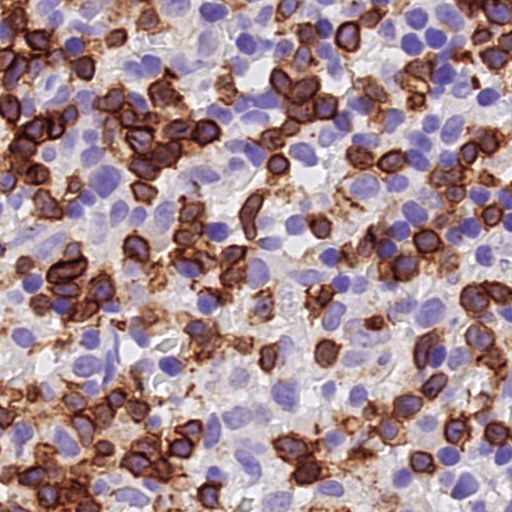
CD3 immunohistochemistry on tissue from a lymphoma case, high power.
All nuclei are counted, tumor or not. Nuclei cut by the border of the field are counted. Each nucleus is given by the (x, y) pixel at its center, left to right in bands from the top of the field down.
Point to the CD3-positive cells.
(5, 57); (17, 18); (36, 39); (56, 58); (116, 37); (147, 19); (287, 7); (301, 58); (306, 33); (347, 36)
(370, 18); (469, 5); (480, 36); (494, 57); (496, 11); (506, 41); (9, 107); (14, 72); (33, 127); (35, 66)
(54, 125); (70, 114); (82, 67); (110, 100); (126, 117); (163, 93); (279, 80); (289, 127); (302, 111); (304, 88)
(325, 107); (375, 92); (418, 69); (418, 99); (6, 180); (23, 145); (36, 174); (74, 186); (109, 130); (140, 139)
(141, 168); (142, 191); (165, 154); (177, 129); (206, 131); (272, 138); (277, 163); (359, 157); (390, 161); (446, 176)
(468, 151); (486, 178); (488, 144); (1, 249); (46, 204); (136, 247); (189, 212); (189, 234); (231, 254); (249, 213)
(321, 227); (349, 254); (365, 246); (385, 247); (425, 240); (440, 221); (455, 193); (491, 215); (23, 264); (39, 303)
(65, 269); (65, 289); (84, 310); (101, 290); (186, 266); (231, 276); (262, 307); (324, 295); (405, 266); (447, 261)
(472, 299); (495, 289); (194, 327); (243, 344); (267, 357); (326, 351); (373, 322); (424, 347); (478, 337); (493, 358)
(5, 416); (74, 400); (83, 428); (103, 415); (103, 447); (116, 397); (137, 409); (145, 447); (180, 447); (189, 430)
(292, 446); (387, 428); (407, 404); (434, 384); (454, 429); (496, 432); (15, 506); (41, 465); (47, 494); (88, 506)
(136, 462); (162, 470); (208, 494); (307, 472); (420, 460)
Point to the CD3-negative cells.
(4, 31); (46, 5); (55, 18); (73, 45); (80, 26); (87, 9); (176, 7); (212, 11); (241, 20); (245, 43)
(263, 15); (284, 47); (323, 27); (323, 49); (325, 1); (378, 2); (386, 28); (411, 43); (416, 17); (434, 37)
(448, 15); (451, 47); (27, 105); (60, 94); (83, 99); (132, 68); (137, 101); (150, 64); (219, 112); (237, 64)
(240, 104); (255, 116); (264, 100); (333, 66); (343, 121); (360, 104); (393, 119); (430, 123); (436, 91); (443, 74)
(461, 89); (487, 96); (48, 154); (89, 135); (91, 155); (103, 180); (205, 174); (234, 145); (235, 163); (255, 154)
(302, 152); (325, 136); (364, 186); (365, 140); (396, 182); (416, 159); (419, 140); (447, 157); (452, 130); (14, 200)
(30, 231); (49, 247); (71, 250); (73, 209); (87, 197); (118, 212); (136, 215); (164, 215); (216, 231); (264, 222)
(270, 241); (295, 224); (398, 230); (413, 212); (429, 198); (453, 235); (470, 226); (478, 195); (483, 255); (505, 197)
(508, 222); (14, 296); (32, 282); (60, 305); (111, 307); (207, 303); (255, 273); (305, 276); (329, 256); (333, 315)
(340, 282); (359, 284); (406, 305); (430, 311); (506, 313); (22, 337); (86, 365); (90, 338); (108, 368); (138, 334)
(144, 365); (165, 344); (170, 365); (239, 377); (284, 345); (352, 357); (383, 358); (437, 355); (458, 356); (20, 431)
(46, 391); (64, 442); (90, 386); (154, 422); (211, 431); (236, 417); (283, 393); (328, 388); (334, 438); (357, 395)
(426, 423); (507, 388); (99, 486); (131, 496); (150, 485); (216, 474); (245, 505); (247, 462); (277, 500); (330, 487)
(402, 477); (447, 455); (464, 485); (478, 506); (484, 448); (503, 454)
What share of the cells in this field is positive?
46%: 115 of 251.